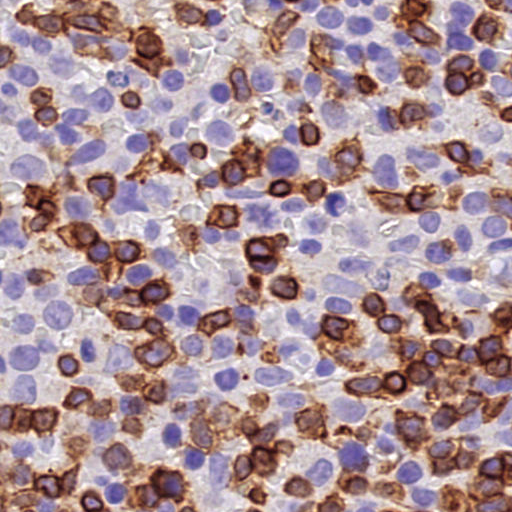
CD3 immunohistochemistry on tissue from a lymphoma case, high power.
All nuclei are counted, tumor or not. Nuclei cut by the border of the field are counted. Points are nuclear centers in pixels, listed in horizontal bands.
Positive:
(3, 54) (24, 16) (49, 23) (84, 39) (86, 22) (147, 44) (191, 15) (284, 22) (324, 47) (411, 7)
(421, 32) (460, 62) (485, 29) (493, 2) (39, 96) (45, 113) (130, 99) (239, 84) (365, 83) (411, 112)
(413, 75) (456, 83) (476, 76) (507, 113) (101, 185) (198, 149) (240, 160) (279, 187) (309, 134) (314, 190)
(347, 159) (456, 150) (39, 222) (84, 233) (98, 250) (126, 250) (223, 216) (258, 249) (386, 200) (415, 201)
(131, 296) (154, 292) (263, 265) (283, 287) (373, 303) (430, 315) (67, 364) (128, 320) (129, 380) (153, 326)
(157, 352) (212, 321) (333, 326) (389, 323) (395, 382) (409, 348) (418, 372) (431, 358) (442, 346) (466, 354)
(489, 346) (499, 365) (5, 416) (45, 418) (77, 396) (100, 406) (131, 425) (155, 390) (201, 432) (249, 426)
(258, 401) (266, 432) (284, 446) (308, 418) (364, 384) (410, 426) (443, 417) (468, 403) (21, 473) (22, 500)
(48, 483) (70, 479) (92, 503) (117, 455) (147, 494) (169, 483) (186, 509) (243, 466) (257, 495) (262, 460)
(297, 487) (330, 506) (356, 485) (441, 448) (464, 458) (488, 487) (493, 466) (493, 505)
40% of the counted nuclei are positive (98 positive).